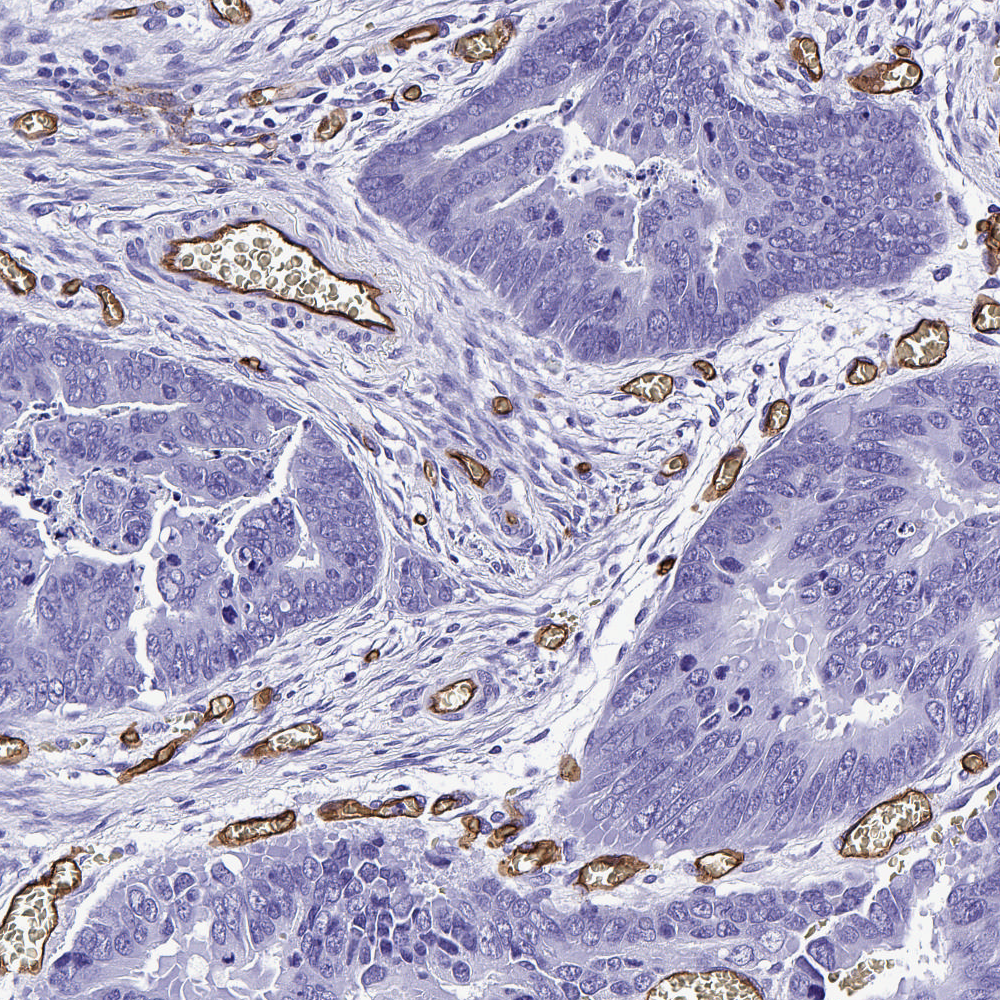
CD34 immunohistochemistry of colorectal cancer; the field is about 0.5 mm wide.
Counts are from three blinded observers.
Vessel count, median: 47
Range across observers: 44 to 55
Microvessel density: about 190 per mm²